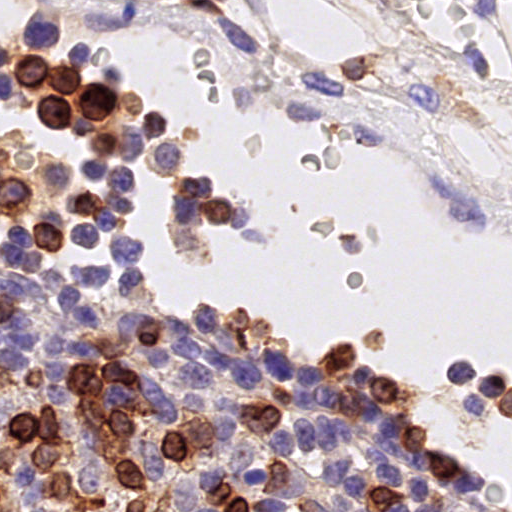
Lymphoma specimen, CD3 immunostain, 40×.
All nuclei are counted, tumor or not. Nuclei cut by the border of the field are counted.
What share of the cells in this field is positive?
About 28%, of roughly 140 counted.